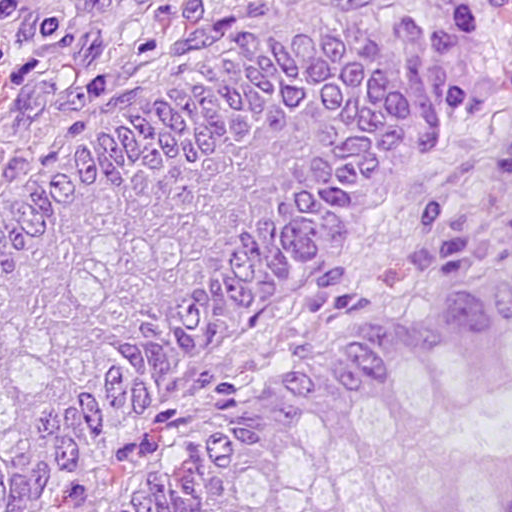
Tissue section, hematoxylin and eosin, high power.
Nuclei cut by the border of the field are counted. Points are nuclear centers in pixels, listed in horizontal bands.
Nuclei:
(7, 7); (28, 26); (48, 26); (66, 40); (93, 50); (147, 46); (178, 48); (193, 10); (224, 23); (246, 44)
(256, 10); (283, 58); (303, 47); (332, 47); (370, 50); (407, 30); (443, 41); (463, 18); (497, 2); (16, 78)
(28, 66); (31, 100); (76, 127); (96, 85); (127, 98); (142, 126); (162, 111); (177, 123); (183, 101); (205, 97)
(214, 121); (230, 96); (238, 126); (253, 99); (259, 80); (266, 65); (275, 117); (291, 95); (319, 70); (331, 96)
(352, 74); (372, 123); (377, 85); (396, 105); (422, 104); (436, 79); (454, 96); (15, 168); (48, 157); (61, 188)
(85, 164); (107, 142); (128, 142); (139, 183); (152, 160); (168, 144); (188, 150); (204, 138); (321, 170); (326, 134)
(346, 174); (352, 147); (368, 164); (505, 165); (16, 239); (28, 218); (39, 197); (249, 243); (266, 229); (298, 242)
(306, 202); (333, 227); (334, 196); (430, 213); (452, 245); (457, 223); (7, 264); (191, 308); (217, 298); (238, 292)
(241, 265); (276, 261); (316, 302); (331, 277); (342, 301); (358, 305); (392, 276); (421, 259); (451, 266); (466, 312)
(502, 297); (132, 356); (148, 329); (157, 362); (184, 340); (203, 378); (209, 332); (298, 383); (303, 350); (350, 379)
(366, 361); (377, 336); (419, 336); (47, 423); (73, 422); (90, 412); (115, 386); (140, 397); (147, 444); (156, 432)
(164, 415); (177, 422); (225, 388); (225, 404); (245, 435); (248, 420); (285, 413); (27, 486); (66, 453); (77, 495)
(125, 450); (140, 500); (157, 491); (176, 501); (184, 478); (195, 456); (219, 449)
The field holds 127 nuclei.